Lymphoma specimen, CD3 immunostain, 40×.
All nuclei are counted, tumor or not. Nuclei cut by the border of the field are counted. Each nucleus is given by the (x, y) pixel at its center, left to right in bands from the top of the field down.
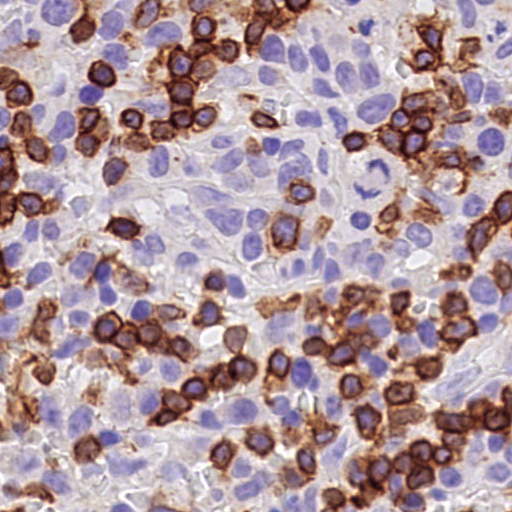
Positive:
(81, 29), (148, 14), (200, 5), (200, 46), (204, 26), (228, 49), (254, 31), (266, 3), (275, 17), (296, 4)
(423, 58), (431, 37), (6, 77), (19, 92), (20, 124), (88, 119), (100, 74), (131, 117), (181, 64), (182, 92)
(182, 117), (204, 69), (205, 116), (262, 119), (399, 119), (415, 101), (420, 122), (456, 98), (459, 117), (5, 160)
(5, 183), (35, 149), (87, 144), (113, 169), (136, 141), (162, 130), (354, 140), (390, 138), (413, 141), (451, 160)
(6, 207), (30, 203), (122, 227), (285, 232), (300, 193), (388, 213), (481, 233), (504, 206), (2, 275), (46, 309)
(167, 312), (208, 313), (213, 283), (353, 294), (399, 301), (455, 304), (502, 275), (45, 376), (108, 327), (127, 339)
(149, 334), (180, 347), (221, 376), (235, 338), (242, 369), (278, 363), (313, 345), (341, 354), (428, 366), (458, 329)
(165, 416), (175, 400), (193, 387), (259, 442), (324, 436), (349, 385), (368, 419), (400, 392), (453, 422), (454, 438)
(496, 419), (86, 449), (221, 455), (291, 477), (305, 461), (333, 497), (379, 469), (402, 462), (419, 475), (420, 450)
(441, 454)
47% of the counted nuclei are positive (91 positive).